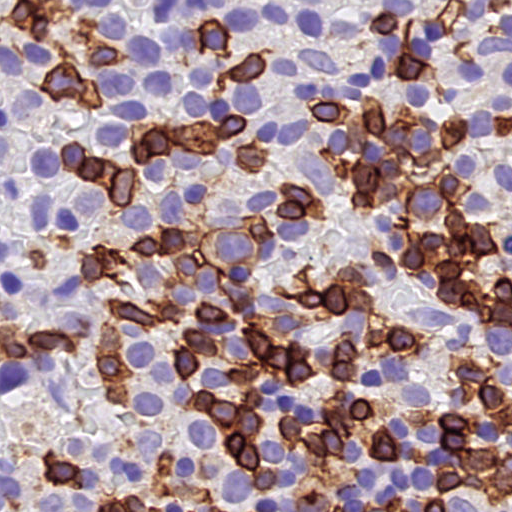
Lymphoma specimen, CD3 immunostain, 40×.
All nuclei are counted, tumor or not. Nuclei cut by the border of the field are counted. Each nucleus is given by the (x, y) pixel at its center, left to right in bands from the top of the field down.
Positive:
(20, 11), (39, 25), (103, 55), (212, 40), (385, 23), (450, 13), (62, 82), (231, 125), (248, 67), (325, 112)
(374, 121), (408, 67), (503, 124), (72, 154), (90, 169), (122, 186), (155, 141), (195, 136), (251, 156), (356, 134)
(365, 177), (390, 169), (393, 136), (450, 183), (451, 131), (145, 246), (171, 240), (259, 231), (289, 209), (299, 194)
(359, 199), (386, 193), (426, 202), (432, 239), (454, 220), (479, 238), (91, 268), (134, 313), (210, 312), (309, 298)
(335, 299), (384, 264), (414, 256), (447, 269), (452, 290), (502, 313), (503, 290), (14, 349), (52, 340), (109, 364)
(185, 362), (200, 342), (256, 341), (278, 357), (299, 370), (341, 371), (345, 351), (400, 338), (470, 374), (203, 400)
(223, 411), (234, 443), (248, 421), (289, 426), (314, 443), (332, 441), (360, 408), (383, 445), (453, 421), (453, 440)
(491, 396), (61, 471), (116, 506), (135, 504), (249, 457), (264, 479), (313, 503), (433, 506), (447, 480), (473, 480)
(480, 457), (504, 475)
38% of the counted nuclei are positive (82 positive).